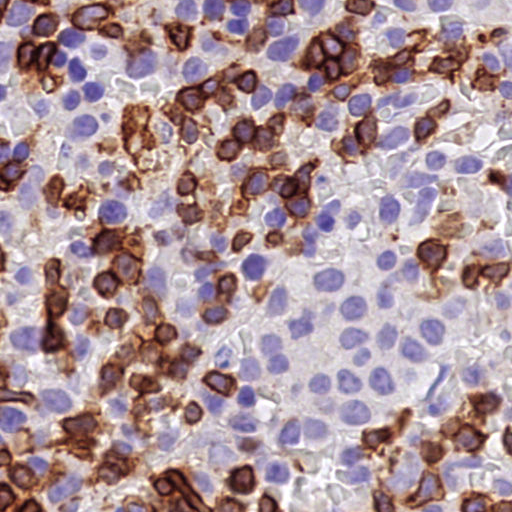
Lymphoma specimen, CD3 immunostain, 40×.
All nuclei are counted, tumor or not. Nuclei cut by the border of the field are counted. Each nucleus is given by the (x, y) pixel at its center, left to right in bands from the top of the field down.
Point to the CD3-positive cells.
(2, 6) (26, 54) (44, 25) (44, 55) (88, 17) (112, 30) (180, 35) (255, 40) (282, 7) (316, 54)
(331, 44) (344, 31) (349, 61) (360, 6) (401, 57) (443, 63) (189, 98) (209, 85) (223, 97) (232, 72)
(247, 82) (276, 121) (332, 69) (424, 127) (485, 82) (2, 183) (4, 151) (11, 170) (20, 151) (53, 190)
(186, 184) (188, 129) (229, 150) (244, 129) (256, 183) (263, 138) (277, 183) (288, 187) (304, 175) (349, 145)
(366, 130) (105, 241) (134, 245) (189, 212) (207, 255) (238, 203) (240, 240) (273, 238) (298, 206) (431, 252)
(1, 259) (51, 272) (56, 302) (105, 283) (115, 318) (126, 268) (149, 309) (215, 313) (225, 283) (471, 275)
(496, 272) (52, 337) (109, 376) (143, 383) (150, 351) (165, 332) (177, 369) (188, 352) (218, 381) (15, 396)
(79, 424) (192, 412) (375, 437) (467, 437) (483, 401) (507, 441) (4, 457) (5, 496) (22, 477) (30, 506)
(107, 475) (117, 463) (162, 485) (187, 490) (231, 505) (242, 478) (267, 504) (382, 502) (426, 490) (431, 451)
(474, 505) (502, 506)
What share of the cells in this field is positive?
45% (92 positive).